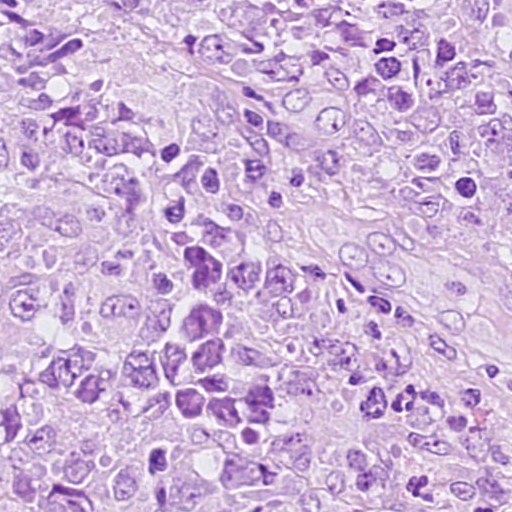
H&E section, 40×.
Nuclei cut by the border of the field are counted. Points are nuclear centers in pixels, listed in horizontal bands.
The field holds 134 nuclei.
Nuclei:
(9, 2), (16, 17), (34, 36), (65, 49), (189, 42), (215, 49), (318, 57), (351, 33), (383, 45), (391, 9)
(414, 36), (445, 50), (28, 126), (30, 79), (40, 102), (59, 113), (74, 119), (95, 84), (124, 111), (204, 126)
(252, 117), (268, 66), (293, 65), (296, 99), (329, 120), (336, 77), (362, 86), (386, 66), (400, 97), (425, 118)
(456, 75), (484, 98), (3, 154), (27, 160), (74, 142), (104, 145), (135, 144), (169, 152), (188, 171), (210, 180)
(253, 138), (254, 169), (279, 131), (296, 176), (329, 161), (366, 132), (426, 161), (453, 142), (465, 186), (68, 225)
(95, 213), (124, 253), (128, 193), (175, 210), (180, 238), (194, 255), (213, 232), (233, 211), (273, 230), (275, 199)
(353, 255), (368, 213), (380, 243), (399, 235), (429, 208), (472, 218), (22, 304), (67, 302), (109, 268), (120, 306)
(161, 282), (161, 311), (206, 272), (222, 296), (245, 274), (279, 277), (284, 306), (304, 295), (314, 271), (340, 304)
(353, 282), (379, 302), (388, 272), (402, 316), (454, 286), (48, 376), (73, 362), (140, 368), (171, 359), (201, 321)
(207, 355), (214, 382), (249, 356), (347, 355), (355, 374), (372, 330), (399, 364), (441, 346), (451, 320), (491, 369)
(11, 421), (41, 439), (88, 388), (156, 404), (189, 402), (222, 406), (248, 435), (256, 414), (260, 395), (374, 402)
(404, 399), (429, 443), (431, 397), (456, 422), (471, 396), (23, 486), (70, 500), (77, 470), (124, 486), (157, 460)
(161, 496), (233, 474), (266, 474), (301, 462), (336, 481), (356, 459), (363, 481), (378, 451), (378, 472), (416, 484)
(462, 490), (482, 509), (489, 487), (499, 457)